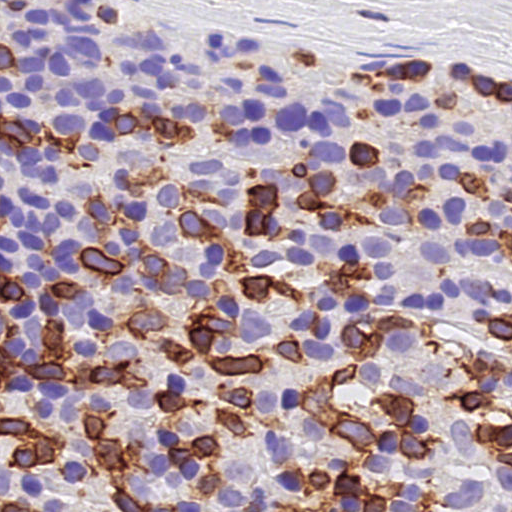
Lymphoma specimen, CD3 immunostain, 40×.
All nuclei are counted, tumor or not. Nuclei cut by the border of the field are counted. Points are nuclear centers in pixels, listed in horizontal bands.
CD3-positive cells: 73 (27% of all counted)
Positive:
(4, 57); (107, 14); (125, 124); (164, 126); (396, 71); (416, 69); (446, 99); (460, 70); (484, 85); (505, 91)
(16, 130); (299, 169); (322, 182); (363, 155); (469, 182); (97, 210); (190, 222); (255, 222); (265, 197); (273, 227)
(309, 200); (330, 219); (478, 228); (508, 240); (12, 291); (64, 289); (98, 260); (153, 264); (172, 279); (256, 286)
(337, 281); (349, 269); (49, 370); (53, 334); (82, 376); (106, 375); (133, 380); (146, 321); (177, 352); (201, 338)
(218, 324); (237, 364); (289, 349); (343, 374); (351, 336); (364, 328); (479, 365); (500, 328); (12, 426); (92, 426)
(170, 401); (204, 444); (233, 423); (236, 397); (317, 397); (354, 431); (400, 409); (411, 445); (470, 401); (484, 431)
(504, 436); (12, 508); (24, 457); (43, 451); (109, 452); (125, 502); (178, 453); (208, 483); (319, 479); (347, 485)
(374, 504); (387, 489); (505, 458)